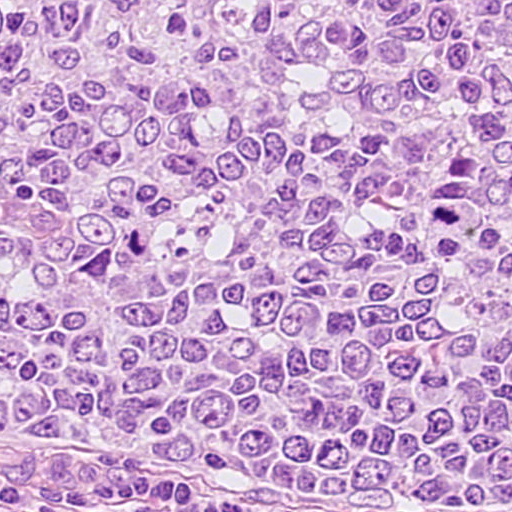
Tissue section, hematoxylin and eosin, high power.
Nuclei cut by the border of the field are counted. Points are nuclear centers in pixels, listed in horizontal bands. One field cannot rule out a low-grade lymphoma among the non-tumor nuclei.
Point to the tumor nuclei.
None.
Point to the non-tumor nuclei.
(0, 21) (9, 56) (13, 20) (29, 28) (49, 19) (64, 56) (68, 14) (76, 33) (87, 16) (112, 39)
(125, 3) (140, 54) (175, 23) (196, 29) (205, 53) (226, 53) (232, 14) (262, 19) (281, 47) (283, 13)
(316, 51) (335, 33) (355, 38) (358, 55) (388, 4) (391, 51) (404, 14) (407, 33) (438, 23) (455, 33)
(458, 55) (476, 44) (486, 26) (488, 7) (503, 34) (507, 11) (2, 123) (13, 81) (21, 123) (27, 110)
(50, 97) (60, 114) (75, 101) (93, 89) (93, 110) (115, 121) (116, 76) (133, 106) (140, 90) (170, 99)
(183, 127) (199, 96) (269, 122) (271, 72) (313, 99) (345, 81) (364, 93) (384, 98) (387, 125) (408, 88)
(427, 80) (470, 90) (486, 125) (497, 84) (12, 170) (38, 155) (54, 172) (64, 135) (82, 159) (84, 135)
(106, 152) (120, 189) (147, 131) (179, 163) (205, 178) (229, 166) (234, 128) (248, 148) (273, 151) (287, 189)
(294, 162) (298, 139) (311, 180) (323, 142) (336, 157) (345, 186) (352, 166) (368, 187) (372, 142) (394, 188)
(414, 145) (450, 190) (462, 166) (498, 191) (503, 152) (5, 244) (24, 192) (24, 245) (29, 218) (54, 198)
(57, 248) (82, 251) (95, 229) (98, 203) (120, 211) (135, 243) (146, 193) (158, 206) (180, 230) (180, 251)
(202, 230) (208, 207) (217, 196) (238, 244) (251, 207) (257, 227) (278, 207) (291, 237) (319, 208) (322, 234)
(337, 253) (374, 239) (382, 202) (393, 244) (407, 221) (411, 254) (445, 215) (447, 246) (488, 238) (3, 309)
(34, 315) (44, 274) (97, 263) (117, 280) (123, 259) (139, 315) (154, 285) (177, 276) (178, 307) (204, 292)
(233, 293) (246, 263) (265, 307) (268, 277) (297, 316) (307, 290) (309, 272) (333, 287) (348, 291) (361, 262)
(377, 314) (379, 291) (386, 267) (415, 308) (425, 283) (480, 266) (488, 310) (505, 263) (9, 358) (27, 369)
(47, 378) (51, 361) (56, 337) (73, 320) (79, 375) (89, 347) (128, 358) (137, 341) (142, 379) (161, 345)
(174, 373) (192, 351) (201, 381) (213, 323) (225, 362) (242, 347) (242, 383) (270, 365) (271, 383) (295, 362)
(319, 358) (340, 322) (354, 358) (379, 336) (403, 366) (404, 332) (429, 328) (432, 378) (462, 345) (490, 374)
(497, 350) (508, 370) (2, 415) (30, 403) (44, 427) (63, 399) (79, 432) (84, 402) (105, 400) (125, 420)
(141, 403) (160, 424) (177, 409) (212, 408) (248, 404) (254, 443) (278, 423) (301, 403) (331, 416) (333, 387)
(350, 417) (358, 437) (371, 391) (381, 438) (400, 408) (406, 445) (436, 424) (469, 417) (471, 389) (483, 442)
(495, 415) (503, 391) (9, 494) (20, 470) (45, 508) (50, 494) (62, 471) (75, 498) (88, 472) (103, 490)
(107, 459) (122, 473) (125, 492) (140, 485) (142, 509) (154, 490) (159, 448) (165, 489) (179, 448) (181, 493)
(210, 508) (214, 460) (229, 507) (264, 464) (283, 473) (297, 448) (305, 481) (332, 455) (332, 485) (369, 472)
(371, 498) (420, 461) (431, 488) (446, 449) (452, 500) (455, 463) (474, 494) (476, 468) (500, 464) (501, 492)
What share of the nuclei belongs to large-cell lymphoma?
None of the 260 nuclei belongs to large-cell lymphoma.